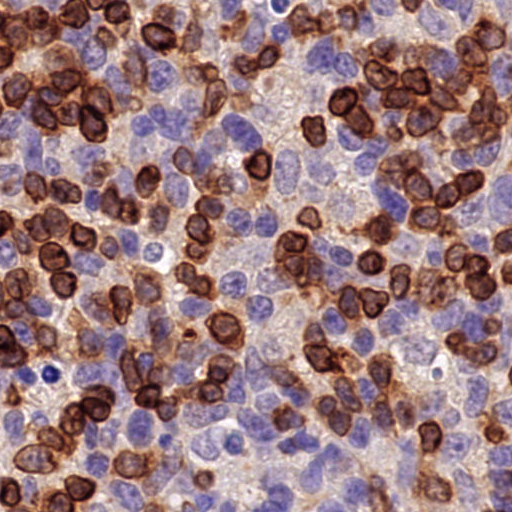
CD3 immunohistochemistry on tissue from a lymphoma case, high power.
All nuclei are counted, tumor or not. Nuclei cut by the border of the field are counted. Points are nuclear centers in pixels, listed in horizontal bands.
Positive:
(4, 56), (17, 37), (36, 18), (45, 35), (59, 58), (74, 13), (96, 3), (106, 35), (116, 10), (156, 35)
(191, 38), (267, 57), (279, 32), (280, 4), (300, 21), (325, 22), (348, 16), (381, 47), (409, 55), (411, 4)
(471, 52), (490, 36), (16, 87), (43, 116), (49, 95), (65, 79), (68, 114), (90, 125), (99, 100), (208, 71)
(213, 97), (241, 83), (241, 101), (244, 65), (342, 101), (359, 120), (379, 74), (396, 98), (416, 81), (422, 121)
(443, 98), (460, 81), (484, 106), (500, 118), (35, 186), (52, 165), (65, 191), (102, 168), (147, 179), (183, 160)
(259, 166), (313, 129), (348, 137), (366, 162), (377, 144), (394, 132), (417, 184), (469, 181), (4, 221), (21, 241)
(37, 227), (55, 221), (84, 236), (110, 247), (118, 204), (159, 217), (195, 250), (197, 228), (209, 207), (293, 241)
(310, 218), (380, 229), (427, 217), (446, 196), (504, 240), (14, 307), (17, 282), (53, 257), (63, 282), (121, 302)
(146, 290), (184, 272), (201, 284), (294, 266), (315, 268), (348, 302), (370, 262), (372, 300), (399, 284), (455, 256)
(477, 263), (480, 285), (507, 271), (4, 335), (11, 356), (46, 337), (89, 341), (131, 372), (146, 366), (162, 329)
(218, 374), (224, 327), (283, 376), (313, 333), (317, 356), (380, 370), (456, 343), (482, 352), (493, 325), (50, 438)
(72, 419), (95, 408), (100, 392), (147, 396), (168, 408), (210, 391), (286, 446), (288, 418), (304, 441), (327, 404)
(339, 422), (347, 394), (383, 416), (405, 413), (429, 435), (493, 432), (10, 492), (34, 458), (60, 503), (79, 487)
(130, 464), (203, 479), (437, 488)
Negative:
(94, 52), (229, 7), (253, 36), (319, 53), (383, 5), (433, 22), (458, 5), (8, 124), (118, 84), (142, 125)
(157, 114), (160, 75), (188, 99), (346, 66), (390, 117), (444, 64), (11, 178), (33, 149), (88, 154), (176, 188)
(203, 159), (214, 141), (241, 131), (285, 171), (322, 172), (461, 158), (489, 150), (6, 254), (92, 199), (128, 241)
(153, 252), (239, 220), (266, 224), (341, 254), (393, 203), (468, 213), (501, 198), (37, 306), (88, 262), (194, 306)
(233, 283), (259, 307), (270, 281), (449, 315), (489, 304), (23, 332), (26, 375), (51, 374), (87, 372), (114, 345)
(181, 374), (253, 362), (333, 320), (363, 341), (391, 322), (419, 349), (474, 326), (14, 421), (91, 434), (107, 436)
(141, 428), (164, 440), (197, 414), (203, 446), (220, 412), (233, 443), (237, 395), (250, 420), (265, 402), (360, 432)
(366, 390), (451, 418), (455, 444), (478, 395), (503, 408), (29, 487), (96, 462), (127, 495), (162, 475), (203, 501)
(269, 507), (281, 494), (312, 477), (331, 506), (355, 490), (464, 484), (500, 502), (501, 455), (501, 479)
60% of the counted nuclei are positive (133 of 222).